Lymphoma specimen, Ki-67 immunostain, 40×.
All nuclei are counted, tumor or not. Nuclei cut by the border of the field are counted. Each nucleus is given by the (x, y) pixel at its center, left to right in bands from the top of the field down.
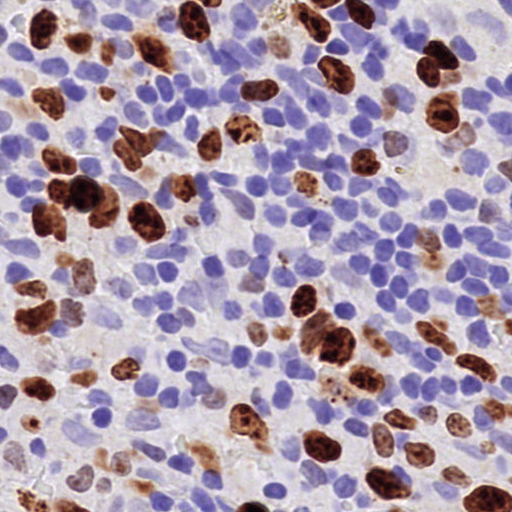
Positive:
(44, 29) (77, 41) (105, 52) (152, 51) (192, 21) (210, 2) (279, 47) (311, 21) (325, 2) (360, 12)
(440, 55) (49, 100) (105, 93) (259, 88) (336, 74) (427, 71) (443, 113) (57, 161) (58, 190) (125, 154)
(135, 140) (165, 142) (183, 188) (210, 145) (242, 128) (305, 183) (364, 161) (394, 142) (461, 135) (505, 169)
(49, 221) (84, 194) (105, 210) (145, 220) (427, 239) (488, 210) (31, 288) (34, 317) (71, 311) (83, 275)
(250, 284) (302, 300) (490, 306) (85, 378) (125, 369) (257, 332) (282, 332) (313, 330) (337, 345) (366, 378)
(376, 342) (436, 337) (475, 365) (6, 395) (30, 423) (37, 387) (246, 421) (320, 445) (382, 439) (399, 418)
(428, 413) (458, 424) (494, 408) (15, 455) (31, 500) (69, 506) (80, 478) (103, 485) (121, 462) (249, 507)
(386, 483) (419, 454) (455, 475) (488, 501)
29% of the counted nuclei are positive (74 positive).